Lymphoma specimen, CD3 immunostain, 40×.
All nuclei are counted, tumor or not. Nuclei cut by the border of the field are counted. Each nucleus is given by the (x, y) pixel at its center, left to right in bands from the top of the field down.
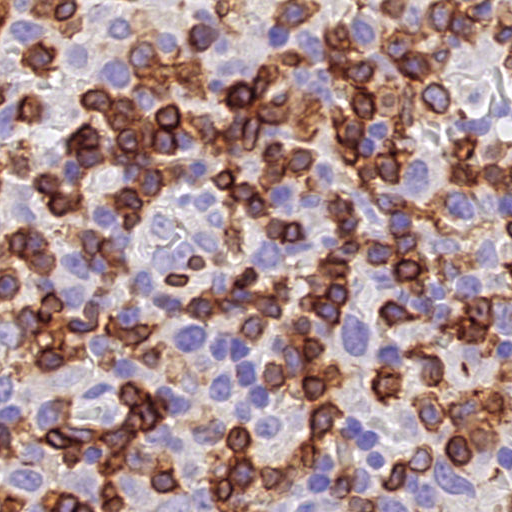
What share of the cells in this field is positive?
56% (134 positive).
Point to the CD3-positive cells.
(37, 56) (64, 10) (142, 53) (203, 35) (221, 7) (291, 14) (291, 58) (337, 36) (392, 7) (397, 49)
(440, 54) (441, 16) (453, 42) (457, 24) (480, 11) (504, 34) (508, 60) (31, 109) (96, 100) (118, 122)
(126, 107) (167, 116) (204, 127) (240, 95) (259, 85) (269, 71) (270, 113) (278, 99) (359, 71) (363, 104)
(412, 66) (436, 97) (20, 165) (48, 183) (70, 171) (83, 137) (88, 157) (127, 140) (130, 172) (141, 160)
(147, 133) (150, 181) (164, 141) (223, 178) (233, 131) (243, 191) (250, 132) (270, 175) (273, 152) (300, 160)
(350, 129) (368, 171) (387, 167) (460, 176) (463, 147) (494, 174) (17, 242) (34, 242) (59, 205) (88, 240)
(127, 198) (130, 219) (232, 238) (256, 207) (274, 228) (291, 233) (337, 208) (348, 224) (350, 245) (378, 252)
(390, 201) (406, 243) (509, 227) (6, 285) (42, 261) (48, 307) (90, 310) (176, 280) (196, 263) (199, 307)
(241, 295) (245, 277) (267, 306) (318, 282) (328, 311) (338, 292) (340, 257) (393, 311) (406, 269) (479, 310)
(27, 323) (49, 360) (134, 333) (154, 353) (251, 327) (273, 374) (291, 359) (301, 325) (312, 348) (432, 370)
(472, 334) (506, 371) (4, 436) (57, 440) (77, 433) (115, 440) (130, 395) (132, 423) (146, 412) (238, 439)
(313, 387) (323, 418) (387, 384) (429, 410) (461, 411) (479, 439) (489, 399) (12, 505) (60, 501) (84, 508)
(108, 491) (111, 463) (113, 505) (163, 481) (224, 489) (242, 474) (270, 476) (286, 480) (307, 454) (340, 488)
(360, 504) (395, 476) (421, 460) (458, 449)